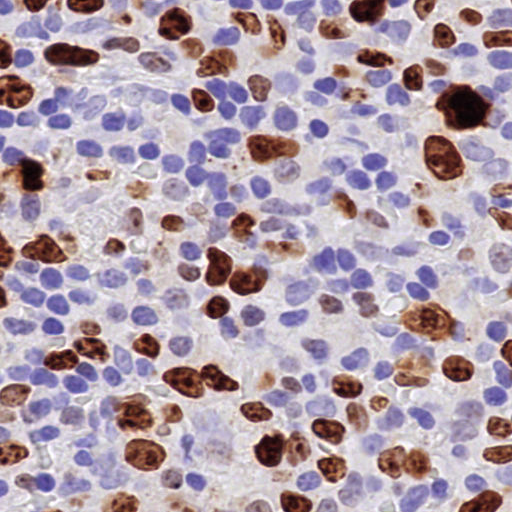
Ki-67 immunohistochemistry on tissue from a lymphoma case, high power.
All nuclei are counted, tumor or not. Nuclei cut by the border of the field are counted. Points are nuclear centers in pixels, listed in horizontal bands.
36% of the counted nuclei are positive (92 positive).
Positive:
(4, 52) (34, 4) (69, 54) (83, 4) (121, 43) (155, 61) (174, 23) (192, 47) (216, 62) (247, 21)
(275, 31) (332, 28) (367, 10) (373, 57) (423, 7) (442, 35) (469, 15) (497, 39) (14, 90) (203, 100)
(259, 87) (340, 70) (353, 93) (413, 77) (435, 66) (461, 106) (32, 174) (97, 174) (138, 188) (270, 146)
(442, 156) (501, 188) (5, 252) (43, 249) (113, 246) (134, 220) (172, 222) (241, 225) (293, 248) (344, 203)
(375, 217) (424, 216) (465, 253) (501, 217) (2, 297) (188, 271) (216, 305) (217, 266) (249, 279) (329, 303)
(362, 297) (367, 310) (60, 359) (89, 326) (90, 347) (146, 345) (183, 380) (218, 378) (266, 381) (291, 383)
(315, 347) (410, 380) (414, 363) (427, 320) (457, 367) (507, 351) (6, 415) (14, 394) (131, 402) (133, 420)
(174, 414) (255, 411) (328, 429) (347, 385) (357, 416) (379, 402) (498, 427) (11, 453) (23, 480) (124, 502)
(144, 453) (170, 478) (259, 506) (268, 449) (294, 502) (296, 448) (326, 505) (331, 467) (392, 460) (418, 462)
(481, 502) (498, 453)